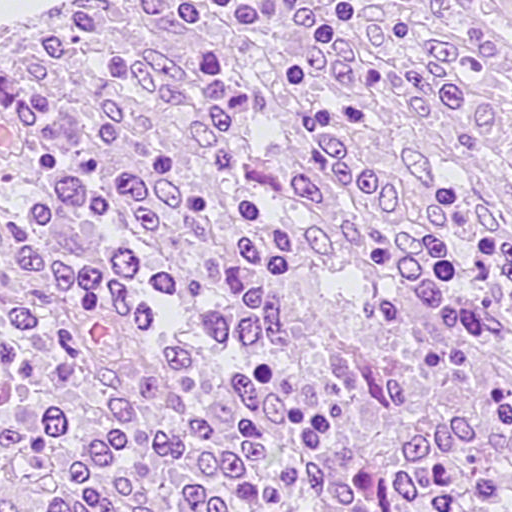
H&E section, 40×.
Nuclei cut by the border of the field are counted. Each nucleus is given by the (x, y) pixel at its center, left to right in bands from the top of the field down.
The field holds 167 nuclei.
Nuclei:
(52, 46); (83, 20); (90, 3); (153, 5); (170, 24); (188, 12); (209, 63); (220, 2); (245, 14); (268, 6)
(304, 16); (316, 57); (323, 33); (343, 48); (344, 10); (373, 12); (375, 35); (400, 29); (441, 50); (475, 34)
(487, 48); (7, 91); (25, 112); (36, 70); (39, 101); (111, 109); (116, 66); (142, 75); (163, 64); (169, 93)
(215, 89); (219, 118); (237, 100); (294, 74); (308, 122); (322, 117); (342, 71); (353, 114); (372, 76); (418, 81)
(419, 105); (435, 69); (451, 95); (484, 115); (47, 159); (70, 190); (89, 165); (107, 132); (131, 185); (162, 163)
(202, 133); (223, 158); (305, 188); (332, 145); (342, 171); (367, 180); (417, 165); (467, 141); (16, 230); (41, 213)
(98, 204); (146, 218); (166, 193); (196, 202); (248, 210); (248, 250); (282, 240); (319, 241); (349, 231); (375, 235)
(380, 255); (388, 198); (407, 243); (434, 246); (435, 214); (445, 195); (486, 217); (487, 244); (506, 250); (22, 317)
(30, 259); (62, 273); (88, 277); (89, 300); (118, 296); (124, 263); (143, 315); (163, 282); (194, 287); (212, 266)
(234, 278); (252, 297); (272, 313); (277, 264); (389, 310); (409, 268); (427, 292); (443, 269); (449, 316); (480, 271)
(488, 319); (507, 269); (6, 352); (26, 369); (64, 370); (65, 341); (97, 332); (107, 377); (176, 356); (215, 325)
(247, 329); (262, 373); (343, 370); (431, 359); (456, 356); (470, 321); (9, 437); (37, 444); (55, 421); (116, 438)
(120, 408); (139, 436); (148, 386); (160, 443); (175, 402); (177, 447); (201, 428); (245, 390); (248, 428); (274, 407)
(285, 386); (295, 415); (309, 394); (309, 437); (319, 423); (335, 411); (394, 391); (443, 436); (461, 428); (496, 394)
(497, 441); (505, 412); (57, 505); (79, 506); (80, 471); (91, 496); (99, 452); (106, 506); (123, 485); (140, 509)
(193, 494); (207, 463); (216, 504); (232, 464); (247, 491); (253, 448); (270, 494); (288, 474); (315, 477); (345, 494)
(361, 480); (382, 496); (404, 485); (416, 448); (439, 475); (442, 502); (484, 486)